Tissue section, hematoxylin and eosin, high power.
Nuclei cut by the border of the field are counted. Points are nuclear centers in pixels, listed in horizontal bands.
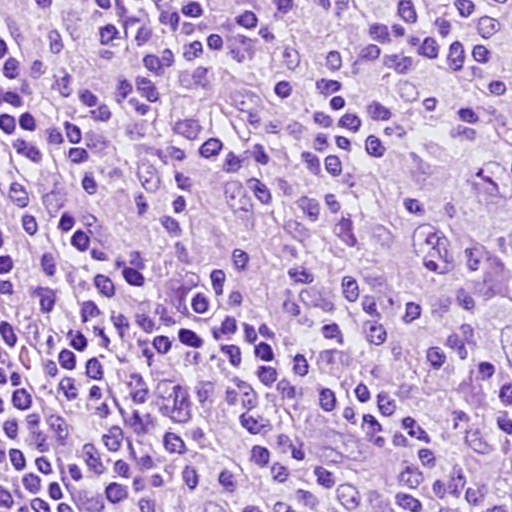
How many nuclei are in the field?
The field holds 233 nuclei.
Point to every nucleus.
(2, 48); (14, 29); (43, 2); (55, 40); (103, 3); (105, 53); (108, 33); (120, 7); (129, 21); (143, 34)
(153, 63); (164, 17); (167, 57); (174, 20); (187, 28); (192, 9); (193, 50); (214, 41); (236, 54); (246, 44)
(247, 19); (266, 33); (283, 4); (291, 57); (323, 2); (333, 60); (341, 3); (369, 51); (379, 32); (389, 60)
(397, 29); (406, 10); (414, 40); (428, 47); (442, 26); (455, 55); (464, 6); (480, 53); (486, 26); (500, 0)
(7, 123); (10, 67); (12, 98); (27, 121); (37, 68); (63, 84); (87, 97); (101, 112); (122, 89); (138, 105)
(146, 87); (187, 127); (200, 75); (246, 100); (253, 119); (272, 125); (283, 89); (293, 127); (322, 118); (327, 86)
(336, 102); (350, 122); (355, 66); (378, 111); (403, 64); (406, 90); (429, 102); (467, 114); (496, 86); (27, 150)
(54, 135); (72, 132); (77, 154); (88, 184); (96, 141); (135, 130); (147, 174); (175, 152); (182, 181); (210, 147)
(231, 162); (259, 189); (260, 154); (284, 186); (311, 161); (320, 142); (333, 164); (342, 141); (374, 146); (395, 130)
(466, 131); (497, 178); (1, 237); (18, 194); (29, 223); (54, 198); (65, 221); (79, 240); (94, 227); (98, 254)
(140, 202); (170, 225); (178, 203); (181, 252); (239, 202); (290, 249); (296, 229); (309, 207); (331, 202); (345, 230)
(414, 205); (432, 248); (449, 209); (5, 263); (6, 287); (44, 298); (47, 262); (89, 310); (104, 284); (120, 260)
(133, 276); (136, 259); (164, 315); (199, 302); (217, 279); (234, 297); (240, 258); (290, 306); (300, 274); (350, 288)
(370, 305); (411, 311); (440, 306); (464, 298); (472, 258); (2, 375); (7, 332); (15, 378); (24, 357); (51, 368)
(67, 358); (76, 339); (93, 368); (101, 333); (119, 321); (145, 322); (148, 355); (161, 342); (189, 337); (192, 356)
(228, 325); (232, 353); (249, 332); (263, 351); (265, 330); (266, 374); (300, 365); (331, 331); (374, 331); (435, 355)
(456, 345); (467, 332); (485, 369); (506, 341); (1, 405); (10, 427); (21, 398); (32, 418); (40, 440); (57, 425)
(68, 387); (94, 391); (103, 409); (113, 438); (137, 387); (140, 421); (173, 443); (175, 405); (205, 391); (231, 395)
(247, 394); (250, 421); (282, 441); (285, 388); (327, 399); (348, 414); (348, 446); (362, 392); (370, 422); (385, 403)
(399, 438); (414, 429); (459, 417); (477, 441); (504, 422); (505, 392); (1, 455); (5, 497); (16, 458); (31, 482)
(39, 504); (43, 465); (54, 490); (64, 507); (75, 471); (89, 502); (92, 457); (115, 491); (121, 468); (138, 483)
(145, 460); (146, 504); (155, 479); (189, 476); (212, 506); (227, 479); (251, 508); (260, 454); (278, 471); (281, 507)
(298, 450); (307, 498); (324, 476); (329, 454); (347, 495); (407, 501); (410, 476); (425, 456); (438, 488); (445, 509)
(455, 480); (475, 493); (496, 508)